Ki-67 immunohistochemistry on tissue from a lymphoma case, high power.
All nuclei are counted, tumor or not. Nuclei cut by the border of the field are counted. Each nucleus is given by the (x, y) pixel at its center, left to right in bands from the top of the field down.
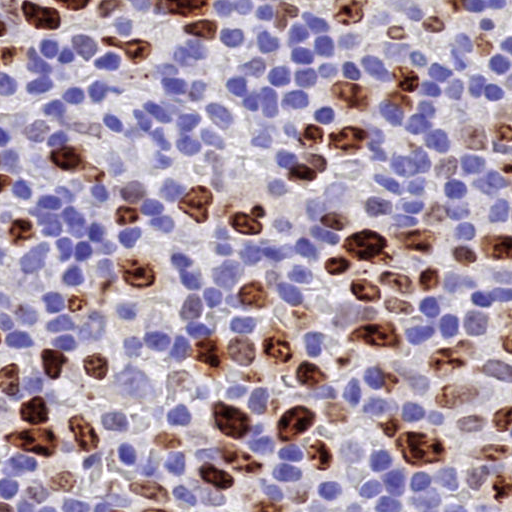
32% of the counted nuclei are positive (85 positive).
Positive:
(2, 27) (7, 54) (11, 10) (40, 16) (72, 3) (106, 7) (129, 47) (187, 7) (201, 28) (279, 19)
(289, 9) (348, 10) (395, 32) (431, 24) (482, 45) (350, 95) (401, 100) (405, 77) (3, 182) (66, 157)
(87, 128) (91, 172) (132, 191) (303, 172) (310, 134) (315, 160) (348, 139) (445, 167) (471, 137) (502, 131)
(20, 230) (126, 215) (197, 203) (245, 223) (258, 209) (334, 220) (367, 246) (418, 239) (434, 213) (464, 254)
(496, 244) (74, 302) (136, 272) (191, 306) (253, 293) (336, 264) (364, 289) (395, 280) (397, 305) (428, 277)
(10, 379) (53, 362) (95, 365) (210, 355) (241, 350) (253, 377) (276, 347) (309, 374) (375, 333) (389, 381)
(451, 356) (498, 370) (507, 342) (33, 409) (34, 441) (82, 432) (167, 440) (230, 420) (295, 422) (335, 412)
(389, 426) (455, 395) (472, 423) (502, 418) (5, 507) (61, 481) (149, 489) (214, 476) (239, 459) (268, 507)
(320, 454) (419, 448) (476, 476) (495, 451) (501, 487)